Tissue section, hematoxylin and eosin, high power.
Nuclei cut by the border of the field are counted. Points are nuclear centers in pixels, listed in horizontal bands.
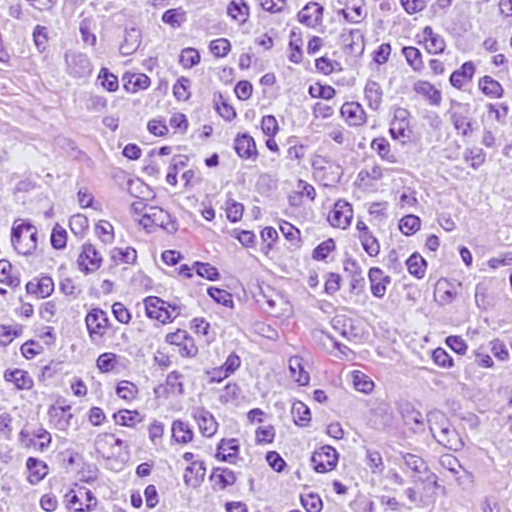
The field holds 145 nuclei.
Nuclei:
(3, 52) (40, 37) (42, 4) (87, 36) (129, 38) (174, 16) (189, 57) (220, 46) (238, 10) (244, 60)
(264, 41) (273, 5) (294, 44) (310, 14) (314, 45) (352, 41) (353, 10) (381, 53) (412, 5) (412, 56)
(430, 40) (490, 44) (498, 58) (505, 6) (107, 80) (111, 122) (135, 82) (156, 127) (178, 121) (181, 89)
(222, 106) (242, 89) (266, 78) (321, 90) (322, 110) (327, 65) (353, 114) (372, 94) (400, 125) (427, 91)
(435, 65) (462, 75) (463, 123) (490, 86) (497, 110) (131, 150) (134, 185) (164, 150) (175, 168) (211, 160)
(244, 146) (269, 130) (306, 189) (325, 171) (380, 146) (475, 156) (23, 237) (58, 236) (78, 224) (84, 197)
(104, 231) (152, 218) (208, 214) (234, 210) (247, 238) (267, 238) (289, 231) (323, 249) (340, 214) (366, 238)
(406, 197) (409, 224) (433, 241) (464, 254) (6, 273) (26, 309) (40, 287) (67, 285) (88, 258) (120, 312)
(121, 256) (160, 309) (171, 256) (183, 270) (205, 270) (220, 296) (236, 288) (270, 298) (331, 281) (378, 280)
(415, 265) (444, 290) (9, 332) (19, 378) (30, 348) (46, 333) (96, 322) (106, 361) (182, 342) (199, 326)
(223, 368) (264, 330) (297, 371) (330, 345) (348, 327) (361, 381) (441, 358) (456, 343) (482, 359) (499, 348)
(35, 438) (60, 414) (77, 387) (96, 415) (111, 447) (126, 390) (127, 417) (155, 429) (181, 432) (205, 421)
(254, 415) (264, 433) (300, 412) (319, 394) (335, 429) (409, 414) (443, 430) (36, 469) (48, 500) (77, 465)
(79, 498) (135, 498) (143, 469) (151, 496) (194, 472) (221, 477) (227, 448) (235, 506) (274, 461) (311, 501)
(324, 458) (340, 487) (374, 459) (413, 461) (456, 469)